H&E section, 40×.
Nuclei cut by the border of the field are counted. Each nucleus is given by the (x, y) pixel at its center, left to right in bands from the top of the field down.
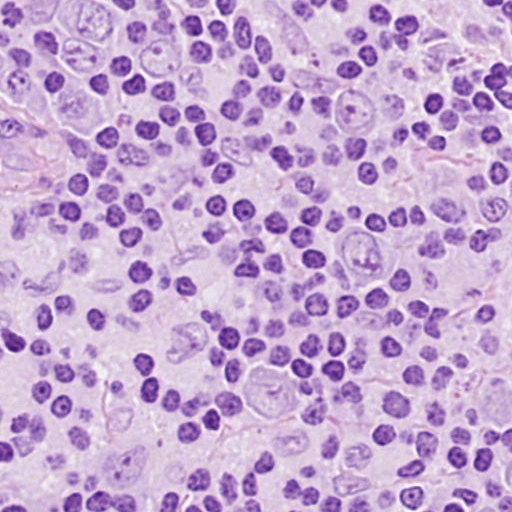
The field holds 239 nuclei.
Nuclei:
(3, 38), (10, 13), (19, 56), (45, 41), (79, 54), (93, 20), (124, 3), (135, 31), (160, 57), (161, 9)
(163, 27), (191, 24), (196, 2), (199, 51), (217, 29), (224, 5), (225, 50), (241, 32), (262, 49), (293, 36)
(301, 9), (316, 1), (338, 4), (355, 34), (367, 54), (378, 13), (384, 39), (400, 41), (405, 24), (431, 34)
(433, 58), (492, 1), (507, 8), (18, 81), (53, 81), (71, 105), (98, 83), (120, 65), (133, 84), (163, 90)
(168, 114), (190, 75), (193, 112), (231, 108), (240, 88), (248, 66), (252, 117), (268, 95), (276, 71), (295, 101)
(311, 81), (320, 105), (348, 69), (354, 108), (392, 104), (409, 72), (432, 102), (448, 119), (459, 104), (461, 85)
(482, 101), (494, 81), (499, 69), (504, 98), (10, 128), (77, 145), (77, 183), (95, 163), (107, 137), (114, 174)
(131, 154), (146, 129), (147, 188), (161, 147), (181, 135), (204, 132), (208, 157), (221, 172), (234, 151), (257, 141)
(281, 156), (285, 129), (304, 155), (304, 183), (328, 132), (331, 154), (354, 147), (366, 172), (389, 163), (398, 135)
(420, 129), (436, 142), (475, 182), (490, 134), (497, 172), (505, 153), (19, 225), (42, 208), (69, 210), (87, 230)
(106, 192), (114, 215), (129, 235), (132, 202), (150, 218), (182, 201), (213, 232), (215, 204), (242, 209), (251, 246)
(275, 222), (300, 236), (310, 215), (320, 195), (334, 221), (353, 211), (363, 250), (374, 222), (397, 217), (416, 215)
(431, 245), (447, 210), (453, 235), (477, 242), (493, 208), (493, 233), (42, 284), (43, 316), (63, 303), (77, 262)
(95, 318), (107, 285), (139, 271), (139, 300), (184, 285), (206, 315), (247, 268), (271, 290), (272, 262), (296, 291)
(297, 318), (312, 258), (313, 281), (315, 304), (337, 272), (345, 305), (376, 298), (394, 316), (399, 280), (417, 308)
(429, 279), (484, 313), (11, 340), (39, 346), (63, 372), (86, 375), (142, 363), (186, 340), (215, 355), (228, 337)
(231, 369), (252, 325), (252, 346), (273, 327), (279, 354), (300, 367), (310, 345), (332, 369), (335, 343), (356, 359)
(389, 346), (410, 331), (413, 375), (427, 353), (430, 328), (440, 376), (459, 360), (488, 342), (18, 422), (21, 445)
(36, 428), (40, 391), (60, 405), (78, 437), (84, 413), (115, 387), (148, 389), (170, 400), (187, 431), (194, 403)
(210, 419), (227, 402), (267, 395), (290, 442), (305, 387), (314, 411), (329, 446), (346, 393), (383, 434), (395, 404)
(425, 444), (434, 413), (459, 435), (470, 415), (490, 436), (506, 438), (4, 451), (13, 508), (54, 461), (70, 477)
(72, 502), (90, 482), (98, 501), (123, 466), (123, 502), (168, 502), (192, 508), (198, 479), (211, 503), (227, 487)
(249, 485), (252, 505), (264, 462), (291, 489), (307, 471), (310, 495), (330, 504), (349, 483), (357, 455), (358, 505)
(386, 498), (410, 468), (411, 496), (452, 507), (456, 456), (464, 494), (482, 458), (492, 489), (505, 503)